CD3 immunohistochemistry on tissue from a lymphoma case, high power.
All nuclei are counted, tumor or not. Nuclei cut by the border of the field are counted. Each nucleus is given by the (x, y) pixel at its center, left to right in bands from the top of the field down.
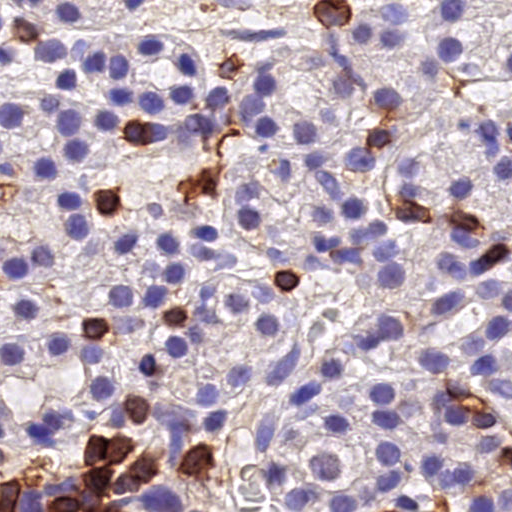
17% of the counted nuclei are positive (26 positive).
Positive:
(24, 30); (332, 12); (230, 66); (132, 131); (152, 132); (378, 138); (107, 201); (408, 211); (464, 220); (495, 253)
(176, 316); (285, 279); (94, 328); (147, 364); (118, 447); (136, 408); (456, 388); (9, 494); (63, 504); (88, 500)
(94, 449); (97, 478); (125, 484); (143, 467); (197, 460); (505, 458)